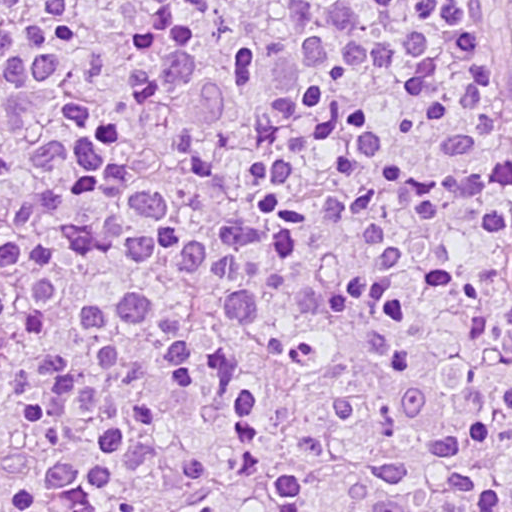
Tissue section, hematoxylin and eosin, high power.
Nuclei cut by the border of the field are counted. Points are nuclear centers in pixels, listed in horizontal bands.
Nuclei:
(4, 41) (9, 2) (34, 34) (54, 6) (63, 32) (142, 40) (162, 16) (179, 34) (198, 4) (243, 56)
(273, 48) (299, 12) (313, 51) (340, 16) (353, 53) (382, 2) (382, 54) (384, 18) (414, 43) (425, 8)
(451, 12) (466, 40) (474, 9) (15, 70) (43, 65) (75, 112) (93, 67) (137, 77) (145, 91) (178, 68)
(211, 102) (240, 75) (284, 106) (311, 95) (327, 123) (336, 72) (356, 118) (405, 125) (413, 85) (426, 66)
(435, 111) (470, 96) (480, 74) (484, 124) (48, 153) (83, 184) (86, 154) (106, 132) (109, 189) (115, 170)
(183, 143) (200, 165) (257, 169) (265, 133) (280, 170) (296, 143) (343, 163) (367, 143) (390, 171) (419, 185)
(456, 144) (464, 185) (501, 172) (8, 253) (22, 213) (40, 254) (50, 198) (78, 237) (103, 244) (139, 247)
(147, 204) (166, 236) (236, 235) (267, 202) (282, 242) (290, 215) (332, 209) (361, 201) (372, 234) (425, 209)
(441, 252) (493, 221) (0, 306) (42, 290) (92, 316) (133, 307) (191, 256) (219, 266) (232, 268) (240, 305)
(250, 268) (274, 280) (308, 300) (337, 302) (356, 286) (376, 291) (389, 257) (393, 309) (437, 277) (469, 290)
(487, 274) (509, 316) (20, 381) (33, 324) (51, 363) (63, 383) (107, 356) (134, 372) (169, 326) (176, 352)
(181, 376) (215, 358) (226, 374) (274, 346) (301, 353) (377, 342) (399, 359) (477, 326) (496, 332) (33, 411)
(51, 435) (55, 405) (87, 398) (109, 439) (142, 414) (209, 413) (244, 402) (244, 430) (280, 415) (310, 444)
(342, 408) (386, 421) (412, 401) (444, 446) (478, 431) (508, 396) (14, 462) (21, 499) (59, 475) (76, 495)
(98, 475) (125, 507) (136, 455) (192, 467) (205, 509) (246, 462) (286, 485) (288, 507) (357, 491) (386, 506)
(390, 472) (461, 481) (487, 500)
The field holds 153 nuclei.